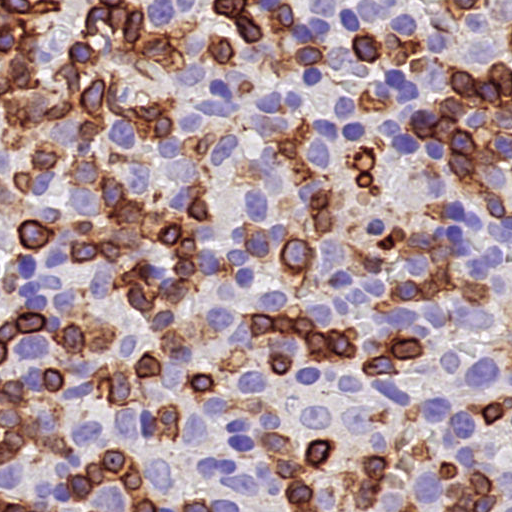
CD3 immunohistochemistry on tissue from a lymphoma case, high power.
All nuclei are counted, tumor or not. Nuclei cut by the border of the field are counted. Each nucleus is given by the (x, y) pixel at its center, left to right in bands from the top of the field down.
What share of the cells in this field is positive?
39% (86 positive).
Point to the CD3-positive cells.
(5, 41); (17, 5); (80, 52); (94, 18); (113, 2); (117, 17); (133, 25); (153, 49); (220, 51); (228, 6)
(248, 28); (285, 14); (307, 55); (364, 47); (391, 40); (464, 2); (3, 85); (23, 79); (58, 111); (70, 75)
(92, 96); (113, 99); (150, 113); (163, 126); (370, 103); (423, 118); (443, 127); (453, 107); (462, 81); (488, 91)
(502, 77); (21, 180); (43, 159); (89, 129); (205, 142); (364, 160); (364, 180); (460, 165); (462, 143); (32, 233)
(83, 227); (86, 252); (109, 249); (170, 233); (187, 245); (197, 210); (295, 253); (319, 200); (322, 221); (139, 299)
(152, 271); (184, 267); (2, 351); (6, 332); (29, 322); (52, 380); (72, 334); (146, 366); (201, 382); (261, 321)
(278, 367); (282, 324); (303, 325); (340, 344); (380, 365); (406, 348); (8, 417); (13, 391); (13, 441); (119, 386)
(169, 416); (273, 442); (492, 412); (15, 508); (81, 485); (94, 472); (113, 459); (132, 480); (144, 506); (285, 467)
(300, 494); (317, 451); (376, 464); (447, 471); (479, 482); (484, 504)